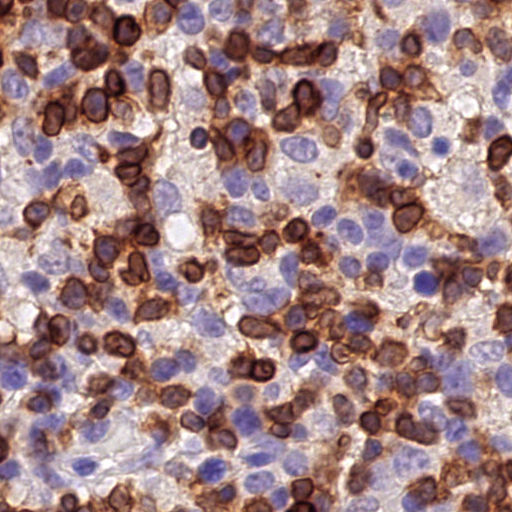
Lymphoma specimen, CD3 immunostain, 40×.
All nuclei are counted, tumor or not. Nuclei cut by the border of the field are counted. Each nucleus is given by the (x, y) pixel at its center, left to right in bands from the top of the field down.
59% of the counted nuclei are positive (107 positive).
Positive:
(5, 6) (75, 10) (89, 53) (102, 15) (127, 30) (159, 12) (195, 57) (237, 45) (262, 54) (297, 55)
(327, 52) (411, 43) (466, 39) (498, 43) (26, 64) (53, 119) (95, 104) (114, 83) (120, 110) (158, 87)
(214, 82) (221, 108) (267, 93) (287, 119) (305, 96) (381, 95) (401, 108) (414, 75) (126, 172) (132, 154)
(199, 137) (222, 148) (237, 131) (256, 155) (331, 135) (364, 147) (372, 181) (471, 128) (499, 152) (36, 212)
(78, 206) (105, 248) (145, 234) (210, 220) (238, 238) (269, 240) (295, 229) (311, 252) (401, 195) (407, 217)
(74, 293) (98, 271) (134, 269) (151, 310) (192, 269) (242, 256) (294, 317) (319, 297) (326, 316) (366, 308)
(451, 290) (471, 276) (503, 319) (40, 348) (58, 329) (86, 343) (100, 382) (117, 343) (240, 364) (257, 327)
(261, 369) (304, 342) (337, 329) (340, 352) (355, 377) (360, 343) (391, 353) (405, 383) (428, 381) (39, 402)
(100, 407) (161, 432) (174, 394) (191, 422) (216, 418) (228, 439) (280, 430) (281, 412) (343, 409) (369, 421)
(384, 405) (404, 425) (460, 406) (4, 448) (68, 502) (120, 496) (225, 492) (257, 505) (302, 487) (303, 507)
(357, 478) (372, 449) (419, 495) (474, 503) (489, 466) (498, 489) (508, 468)